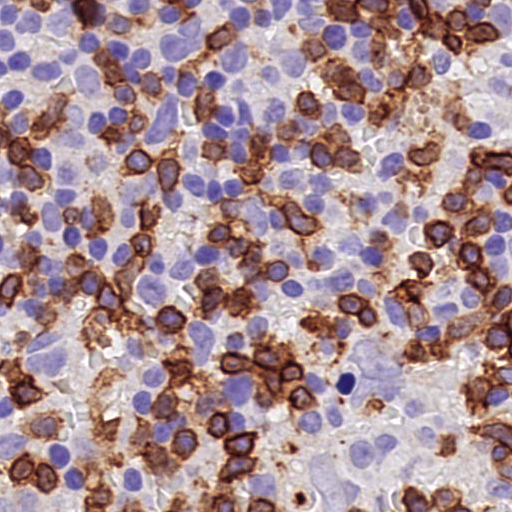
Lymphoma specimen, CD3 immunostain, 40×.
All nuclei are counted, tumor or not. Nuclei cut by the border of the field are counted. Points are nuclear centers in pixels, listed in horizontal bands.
CD3-positive cells: 100 of 249 (40%)
Positive:
(39, 4); (84, 11); (100, 13); (218, 39); (315, 48); (342, 8); (374, 4); (378, 48); (383, 24); (418, 7)
(452, 42); (457, 19); (482, 32); (52, 110); (124, 93); (136, 122); (151, 83); (204, 107); (307, 102); (343, 75)
(349, 91); (417, 76); (18, 150); (30, 177); (110, 134); (138, 161); (167, 172); (213, 151); (250, 174); (257, 146)
(287, 130); (320, 153); (336, 135); (345, 157); (424, 154); (474, 175); (499, 160); (70, 214); (102, 211); (141, 244)
(147, 217); (216, 233); (230, 208); (238, 247); (299, 219); (439, 232); (454, 201); (469, 252); (478, 225); (508, 194)
(9, 287); (26, 258); (46, 316); (74, 264); (89, 282); (108, 298); (169, 318); (206, 277); (211, 298); (237, 300)
(253, 257); (277, 270); (349, 304); (366, 316); (409, 289); (417, 314); (421, 261); (479, 279); (501, 298); (235, 362)
(266, 357); (272, 383); (291, 371); (415, 350); (437, 350); (461, 326); (497, 336); (505, 374); (509, 320); (27, 391)
(42, 425); (162, 407); (184, 443); (204, 405); (218, 424); (239, 444); (300, 398); (478, 387); (500, 432); (20, 468)
(44, 476); (100, 496); (155, 454); (226, 506); (236, 467); (261, 506); (413, 501); (444, 496); (459, 509); (499, 453)
Negative:
(5, 40); (8, 14); (19, 60); (28, 22); (58, 22); (68, 55); (88, 42); (117, 22); (117, 49); (137, 5)
(140, 57); (168, 13); (177, 46); (190, 2); (190, 26); (234, 56); (238, 17); (262, 16); (280, 7); (293, 62)
(303, 7); (312, 23); (334, 35); (359, 29); (360, 51); (404, 18); (438, 4); (440, 60); (474, 11); (483, 1)
(501, 17); (507, 58); (2, 68); (12, 99); (19, 123); (47, 70); (75, 115); (85, 79); (96, 122); (117, 115)
(130, 73); (163, 120); (167, 73); (186, 84); (213, 80); (224, 114); (244, 113); (270, 73); (273, 111); (308, 125)
(328, 114); (353, 112); (369, 79); (396, 78); (41, 158); (65, 174); (69, 138); (123, 142); (137, 188); (193, 183)
(213, 131); (214, 191); (233, 187); (237, 152); (241, 134); (279, 153); (290, 178); (301, 151); (318, 182); (367, 153)
(368, 132); (390, 166); (478, 130); (495, 178); (0, 242); (17, 201); (32, 237); (50, 216); (63, 196); (71, 236)
(86, 218); (97, 247); (121, 254); (127, 216); (173, 199); (206, 254); (254, 216); (275, 218); (313, 203); (350, 245)
(367, 202); (385, 196); (396, 217); (418, 213); (494, 245); (501, 221); (32, 306); (42, 264); (55, 284); (151, 290)
(157, 265); (181, 269); (260, 290); (291, 287); (294, 259); (323, 257); (341, 281); (365, 287); (370, 256); (394, 310)
(444, 308); (469, 296); (21, 337); (41, 342); (47, 361); (95, 359); (135, 346); (153, 377); (200, 341); (235, 340)
(256, 324); (325, 346); (342, 326); (345, 383); (373, 359); (428, 333); (5, 406); (11, 444); (62, 385); (142, 402)
(161, 431); (237, 390); (237, 420); (310, 421); (314, 384); (334, 416); (364, 390); (385, 442); (413, 407); (426, 432)
(496, 395); (58, 455); (73, 477); (132, 479); (262, 483); (350, 491); (361, 453); (499, 488); (505, 470)